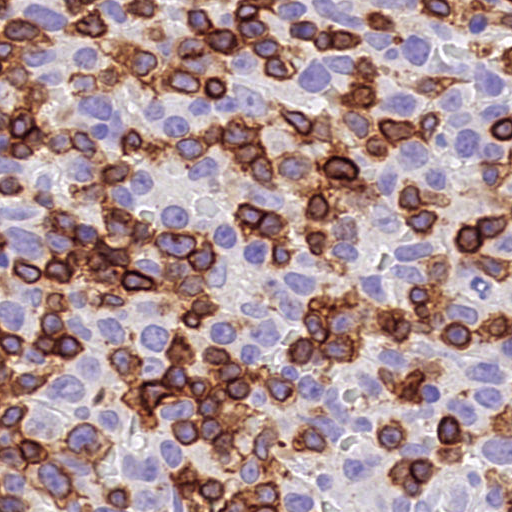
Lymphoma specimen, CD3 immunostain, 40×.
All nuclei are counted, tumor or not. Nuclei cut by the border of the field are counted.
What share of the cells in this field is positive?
About 53%, of roughly 220 counted.